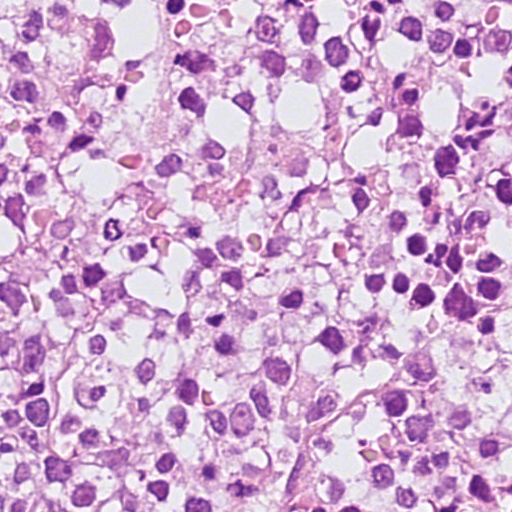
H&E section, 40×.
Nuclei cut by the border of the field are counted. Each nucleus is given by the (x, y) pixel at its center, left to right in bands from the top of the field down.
Nuclei:
(22, 61), (32, 25), (99, 40), (121, 2), (174, 5), (181, 27), (195, 61), (198, 9), (225, 16), (266, 27)
(272, 62), (291, 4), (307, 26), (335, 51), (369, 26), (376, 6), (393, 1), (410, 27), (439, 40), (443, 10)
(462, 47), (491, 14), (497, 39), (12, 125), (23, 90), (56, 119), (94, 119), (121, 90), (132, 64), (133, 76)
(190, 100), (233, 69), (243, 100), (273, 91), (310, 67), (351, 80), (374, 116), (399, 79), (408, 124), (410, 95)
(471, 121), (484, 105), (490, 116), (508, 76), (1, 140), (2, 173), (32, 129), (35, 184), (37, 145), (79, 141)
(97, 153), (130, 160), (167, 164), (212, 149), (215, 168), (242, 187), (270, 187), (272, 147), (298, 165), (333, 137)
(360, 178), (446, 160), (458, 140), (474, 144), (485, 133), (504, 190), (16, 209), (41, 216), (62, 228), (111, 229)
(137, 251), (138, 193), (154, 210), (160, 244), (193, 230), (199, 192), (220, 199), (229, 247), (254, 239), (276, 245)
(302, 195), (338, 249), (359, 199), (380, 255), (396, 220), (415, 244), (424, 195), (436, 217), (440, 249), (469, 248)
(476, 219), (10, 296), (35, 302), (56, 294), (68, 283), (92, 274), (112, 290), (136, 305), (192, 285), (204, 256)
(213, 319), (232, 278), (291, 298), (374, 281), (399, 282), (422, 294), (432, 260), (441, 277), (453, 261), (459, 304)
(487, 262), (488, 287), (5, 342), (32, 354), (97, 343), (116, 324), (145, 370), (156, 333), (183, 323), (225, 344)
(276, 369), (331, 339), (357, 354), (366, 326), (388, 352), (420, 366), (432, 324), (483, 383), (486, 324), (4, 447)
(10, 417), (28, 435), (34, 388), (36, 411), (70, 423), (88, 436), (96, 392), (143, 404), (176, 417), (187, 390)
(205, 397), (216, 420), (241, 419), (260, 398), (320, 408), (323, 443), (384, 444), (394, 402), (419, 425), (459, 418)
(487, 447), (17, 505), (20, 472), (56, 468), (82, 494), (114, 457), (128, 498), (157, 488), (165, 462), (197, 505)
(208, 470), (241, 487), (248, 470), (294, 473), (318, 509), (335, 489), (350, 508), (368, 454), (382, 474), (404, 456)
(404, 496), (421, 466), (438, 491), (440, 459), (449, 507), (450, 482), (479, 488)
The field holds 177 nuclei.